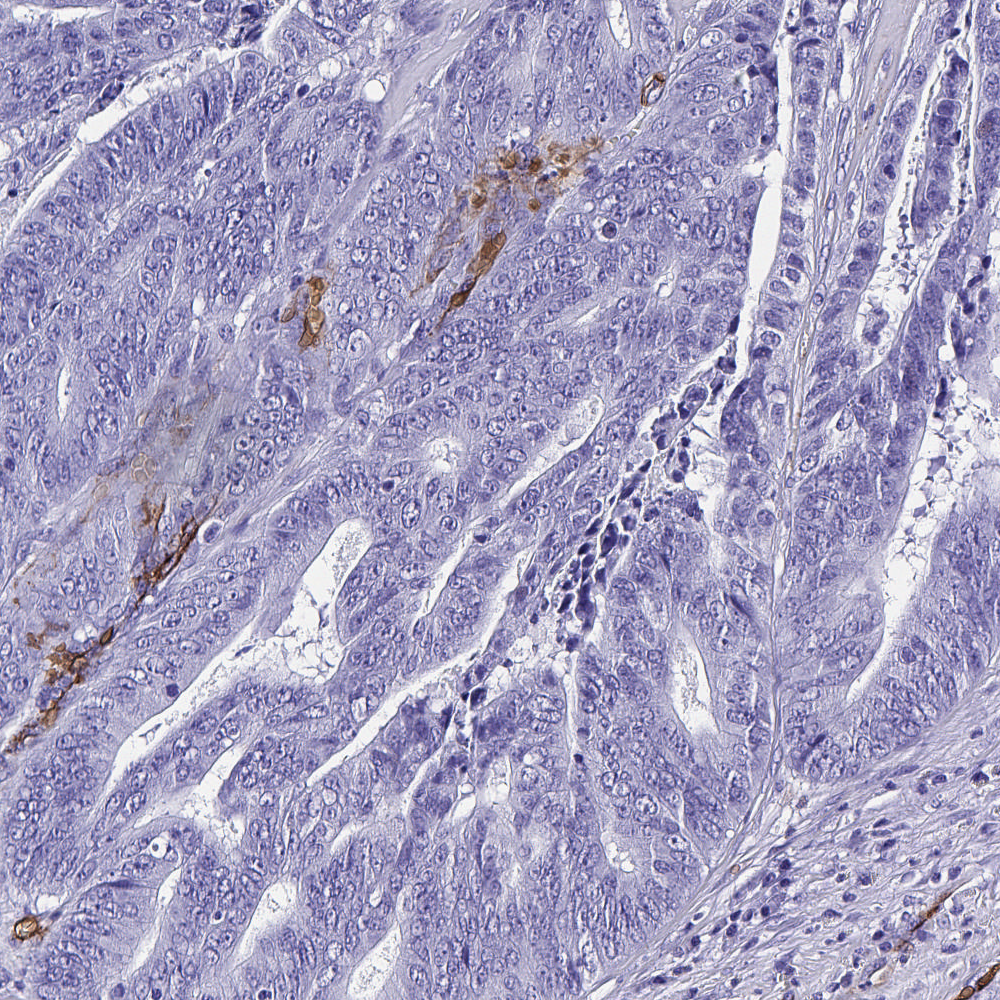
Colorectal carcinoma stained for CD34.
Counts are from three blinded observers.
The field holds about 14 CD34-positive vessels, or roughly 60 per mm². The observers' counts ran from 3 to 16.